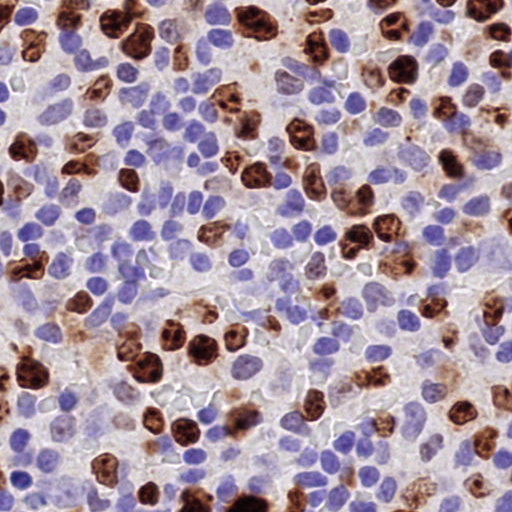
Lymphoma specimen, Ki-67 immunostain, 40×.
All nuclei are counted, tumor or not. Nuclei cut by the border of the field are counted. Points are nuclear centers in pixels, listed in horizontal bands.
39% of the counted nuclei are positive (92 of 236).
Positive:
(5, 12), (31, 44), (68, 19), (75, 4), (114, 22), (135, 8), (139, 41), (169, 31), (181, 56), (193, 4)
(254, 22), (314, 1), (316, 46), (318, 15), (381, 4), (395, 24), (445, 2), (483, 8), (498, 59), (499, 31)
(94, 118), (98, 89), (227, 96), (246, 124), (287, 82), (372, 73), (398, 94), (404, 68), (444, 107), (472, 95)
(495, 111), (17, 185), (22, 147), (82, 164), (83, 141), (128, 179), (232, 159), (255, 175), (291, 163), (301, 134)
(313, 181), (450, 162), (506, 189), (213, 232), (340, 195), (355, 241), (360, 201), (387, 225), (507, 219), (28, 267)
(79, 302), (201, 311), (315, 265), (325, 291), (329, 310), (399, 263), (432, 306), (492, 307), (3, 378), (31, 373)
(128, 342), (146, 368), (170, 335), (202, 350), (235, 337), (246, 365), (272, 326), (371, 376), (450, 335), (450, 374)
(3, 408), (63, 428), (124, 421), (125, 393), (149, 446), (151, 418), (184, 431), (243, 419), (312, 405), (384, 423)
(462, 412), (485, 440), (501, 397), (2, 479), (105, 469), (147, 492), (195, 500), (240, 497), (295, 500), (348, 475)
(419, 491), (477, 485)
Negative:
(6, 52), (26, 14), (69, 41), (88, 62), (156, 2), (161, 57), (202, 50), (217, 13), (220, 37), (339, 40)
(421, 33), (435, 52), (442, 16), (1, 118), (3, 92), (56, 112), (59, 83), (126, 72), (132, 94), (146, 119)
(159, 103), (173, 120), (180, 84), (187, 104), (204, 80), (207, 110), (300, 68), (320, 94), (330, 115), (354, 101)
(387, 116), (418, 108), (457, 122), (458, 73), (491, 80), (44, 139), (51, 187), (122, 132), (133, 158), (157, 149)
(175, 154), (192, 159), (193, 130), (207, 166), (208, 145), (273, 148), (281, 181), (329, 141), (336, 175), (375, 136)
(379, 176), (401, 175), (413, 156), (454, 189), (486, 159), (5, 242), (12, 207), (29, 231), (31, 250), (48, 213)
(70, 193), (85, 215), (115, 202), (122, 249), (141, 231), (146, 203), (164, 193), (170, 228), (177, 204), (179, 249)
(194, 201), (212, 206), (238, 255), (240, 229), (280, 238), (292, 204), (301, 230), (325, 235), (412, 202), (434, 235)
(445, 214), (478, 205), (24, 295), (61, 265), (95, 261), (96, 285), (100, 311), (128, 291), (131, 270), (199, 261)
(245, 274), (276, 270), (282, 302), (289, 283), (295, 313), (352, 308), (376, 296), (437, 288), (440, 263), (467, 257)
(48, 332), (118, 320), (326, 345), (341, 330), (376, 352), (407, 320), (427, 358), (490, 333), (505, 352), (18, 439)
(26, 405), (66, 399), (163, 443), (207, 413), (216, 432), (289, 443), (295, 424), (343, 441), (365, 446), (367, 426)
(412, 419), (431, 446), (434, 392), (6, 499), (21, 479), (47, 460), (96, 502), (125, 503), (193, 456), (193, 475)
(258, 482), (307, 457), (310, 479), (316, 497), (330, 461), (338, 497), (363, 506), (368, 476), (381, 451), (386, 489)
(451, 503), (464, 453), (502, 458), (504, 503)